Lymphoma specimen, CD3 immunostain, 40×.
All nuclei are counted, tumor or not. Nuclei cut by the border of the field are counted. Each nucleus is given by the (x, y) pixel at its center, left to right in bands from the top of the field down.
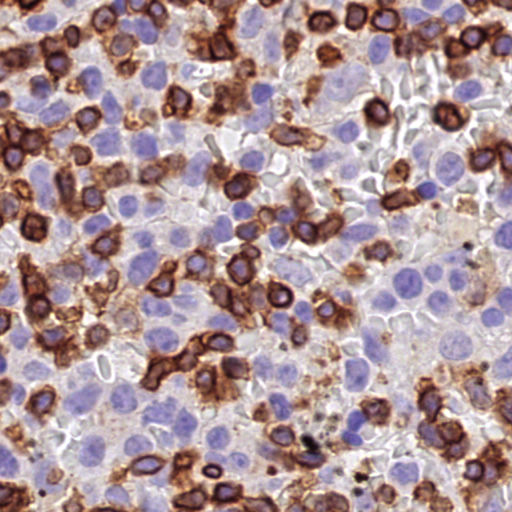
52% of the counted nuclei are positive (125 positive).
Positive:
(8, 1), (16, 58), (27, 2), (50, 44), (57, 63), (71, 34), (102, 18), (121, 43), (137, 3), (156, 9)
(180, 1), (220, 47), (221, 2), (266, 2), (291, 42), (322, 21), (326, 53), (355, 16), (385, 1), (385, 19)
(409, 44), (431, 28), (455, 48), (470, 1), (473, 36), (478, 6), (493, 28), (502, 45), (503, 2), (1, 68)
(3, 100), (88, 117), (133, 120), (168, 109), (177, 96), (246, 68), (377, 110), (447, 116), (458, 67), (12, 157)
(13, 131), (22, 188), (32, 140), (65, 183), (80, 154), (116, 174), (161, 168), (221, 170), (237, 185), (285, 133)
(315, 141), (399, 171), (482, 158), (505, 156), (9, 204), (33, 225), (91, 198), (103, 244), (248, 230), (251, 251)
(265, 216), (306, 231), (329, 225), (379, 251), (399, 199), (466, 205), (2, 279), (25, 265), (34, 283), (38, 306)
(68, 313), (74, 271), (100, 296), (112, 279), (126, 318), (161, 284), (170, 265), (195, 263), (221, 293), (238, 307)
(240, 269), (258, 296), (279, 293), (325, 308), (4, 320), (52, 336), (65, 353), (98, 334), (156, 372), (190, 353)
(205, 378), (220, 341), (233, 366), (299, 335), (3, 389), (14, 432), (42, 401), (282, 435), (376, 410), (429, 434)
(430, 402), (450, 431), (477, 393), (506, 407), (5, 493), (54, 476), (72, 506), (105, 509), (147, 465), (183, 461)
(190, 499), (211, 472), (227, 491), (231, 507), (259, 505), (295, 507), (296, 490), (308, 458), (330, 502), (384, 494)
(424, 490), (440, 504), (456, 450), (473, 468), (490, 471)